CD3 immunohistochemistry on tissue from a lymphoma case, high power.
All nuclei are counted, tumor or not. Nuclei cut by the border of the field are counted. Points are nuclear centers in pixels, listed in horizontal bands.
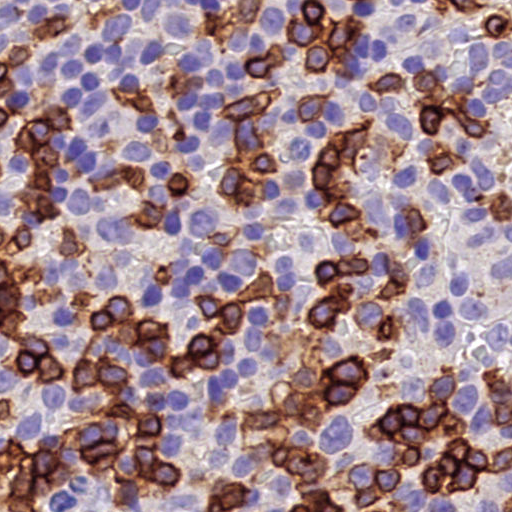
Positive:
(18, 57); (56, 24); (249, 9); (264, 62); (301, 33); (312, 11); (315, 57); (339, 35); (465, 4); (494, 24)
(2, 68); (2, 116); (4, 86); (17, 99); (62, 121); (141, 102); (180, 83); (239, 108); (261, 101); (309, 108)
(385, 81); (423, 81); (429, 118); (25, 141); (40, 130); (43, 182); (47, 155); (136, 178); (177, 183); (229, 180)
(244, 190); (246, 135); (263, 163); (320, 175); (329, 156); (352, 142); (440, 163); (473, 129); (22, 237); (28, 219)
(46, 208); (66, 248); (148, 214); (222, 238); (343, 213); (414, 222); (471, 194); (501, 207); (2, 272); (5, 298)
(32, 274); (110, 313); (207, 306); (231, 314); (256, 287); (281, 305); (324, 311); (325, 272); (345, 290); (352, 265)
(390, 289); (12, 321); (24, 361); (35, 346); (49, 368); (84, 374); (111, 374); (127, 335); (151, 329); (181, 365)
(200, 344); (207, 360); (303, 377); (347, 371); (386, 328); (491, 376); (3, 408); (90, 434); (110, 429); (148, 424)
(262, 419); (293, 402); (339, 394); (389, 421); (408, 414); (409, 433); (432, 415); (442, 386); (500, 396); (502, 415)
(9, 456); (21, 506); (25, 474); (40, 486); (44, 461); (59, 475); (97, 451); (126, 463); (129, 495); (144, 455)
(164, 474); (232, 495); (280, 455); (299, 508); (307, 468); (314, 498); (329, 508); (361, 476); (367, 498); (387, 479)
(411, 456); (432, 479); (448, 464); (459, 450); (465, 477); (476, 459); (502, 458); (507, 505)
Negative:
(2, 40); (5, 10); (36, 13); (50, 61); (61, 7); (71, 43); (93, 51); (113, 53); (115, 26); (130, 3)
(148, 9); (150, 52); (176, 25); (190, 1); (200, 52); (208, 4); (238, 39); (256, 42); (271, 21); (292, 6)
(361, 8); (362, 47); (378, 50); (395, 2); (404, 22); (418, 1); (458, 34); (477, 56); (500, 49); (508, 61)
(23, 75); (71, 68); (71, 96); (88, 81); (91, 104); (114, 73); (128, 83); (146, 123); (187, 101); (188, 64)
(201, 121); (211, 100); (213, 77); (233, 89); (234, 71); (269, 117); (289, 115); (332, 112); (340, 81); (353, 66)
(366, 101); (386, 103); (399, 125); (412, 64); (439, 71); (462, 85); (476, 107); (496, 76); (496, 92); (19, 163)
(58, 142); (60, 175); (75, 148); (86, 161); (98, 128); (103, 171); (135, 151); (160, 169); (186, 143); (195, 162)
(219, 132); (270, 190); (293, 179); (299, 148); (314, 129); (405, 176); (423, 146); (437, 189); (460, 181); (462, 144)
(482, 173); (4, 203); (57, 194); (78, 201); (97, 203); (106, 229); (125, 234); (157, 193); (172, 222); (185, 245)
(201, 223); (252, 211); (253, 230); (287, 205); (305, 241); (313, 200); (342, 243); (376, 210); (398, 199); (399, 225)
(421, 248); (475, 213); (484, 235); (508, 232); (27, 302); (50, 273); (62, 316); (68, 266); (75, 281); (105, 280)
(120, 258); (151, 294); (178, 265); (179, 287); (193, 274); (212, 256); (228, 281); (242, 261); (257, 315); (282, 263)
(285, 281); (301, 296); (368, 315); (379, 263); (418, 311); (424, 276); (442, 309); (459, 283); (472, 308); (502, 267)
(2, 345); (6, 380); (59, 341); (96, 350); (110, 344); (124, 354); (141, 358); (151, 377); (157, 347); (227, 351)
(228, 377); (247, 366); (252, 337); (266, 353); (331, 347); (443, 332); (497, 336); (29, 426); (49, 441); (52, 395)
(85, 403); (129, 395); (155, 400); (169, 443); (170, 422); (176, 400); (191, 419); (214, 388); (225, 431); (299, 438)
(334, 435); (412, 389); (465, 398); (481, 419); (506, 432); (61, 501); (69, 455); (77, 484); (218, 458); (243, 465)
(253, 496); (279, 484); (385, 455); (415, 500); (442, 505); (486, 506); (505, 481)
CD3-positive cells: 118 of 295 (40%)